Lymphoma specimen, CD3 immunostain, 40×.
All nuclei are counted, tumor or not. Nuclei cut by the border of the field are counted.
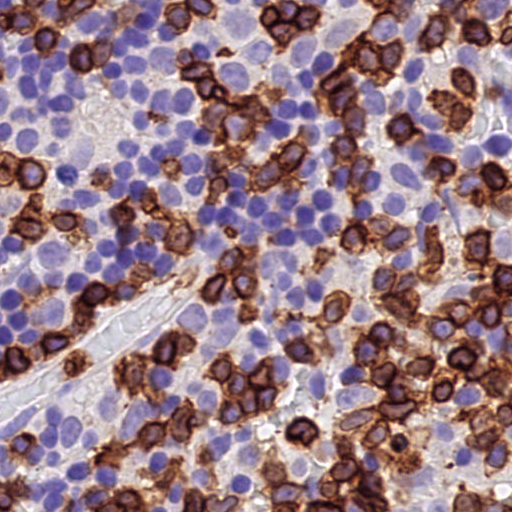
About 41% of the roughly 320 nuclei counted are positive.